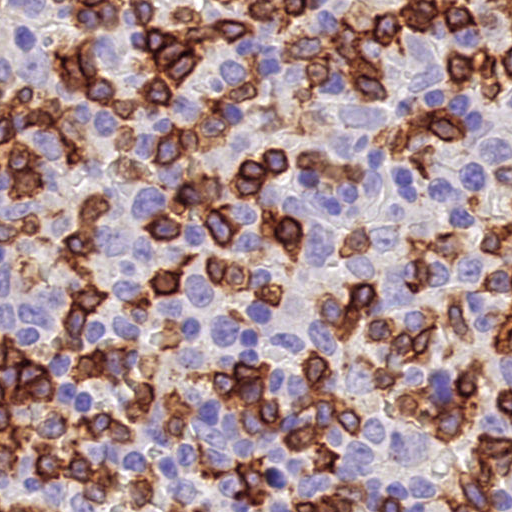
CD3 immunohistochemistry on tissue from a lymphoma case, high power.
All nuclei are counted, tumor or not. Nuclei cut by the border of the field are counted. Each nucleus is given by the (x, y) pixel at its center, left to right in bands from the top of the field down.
45% of the counted nuclei are positive (113 positive).
Positive:
(85, 61); (87, 17); (91, 2); (108, 14); (144, 12); (154, 39); (168, 54); (183, 14); (194, 34); (223, 1)
(231, 29); (262, 9); (294, 5); (307, 47); (347, 43); (385, 26); (418, 13); (456, 17); (478, 59); (507, 61)
(18, 122); (25, 95); (39, 118); (100, 91); (123, 107); (158, 92); (181, 66); (211, 126); (243, 92); (303, 94)
(316, 72); (371, 85); (459, 67); (488, 66); (491, 89); (4, 130); (18, 159); (26, 183); (70, 131); (124, 138)
(169, 147); (189, 139); (211, 188); (246, 187); (250, 169); (275, 160); (310, 160); (416, 141); (445, 129); (6, 232)
(28, 228); (74, 244); (93, 208); (164, 227); (176, 206); (190, 194); (218, 226); (287, 230); (355, 242); (490, 243)
(88, 299); (164, 282); (215, 269); (234, 274); (270, 294); (330, 310); (363, 296); (420, 269); (498, 281); (8, 375)
(29, 372); (75, 322); (90, 363); (112, 363); (130, 359); (148, 364); (169, 339); (222, 382); (245, 371); (314, 368)
(379, 329); (382, 378); (401, 344); (421, 340); (457, 320); (504, 337); (3, 416); (41, 389); (51, 429); (102, 421)
(119, 432); (143, 394); (250, 391); (250, 422); (270, 411); (301, 437); (323, 413); (349, 421); (405, 405); (449, 425)
(495, 446); (506, 402); (49, 466); (78, 469); (93, 491); (140, 490); (252, 477); (305, 507); (324, 457); (391, 506)
(474, 494); (499, 499); (504, 463)